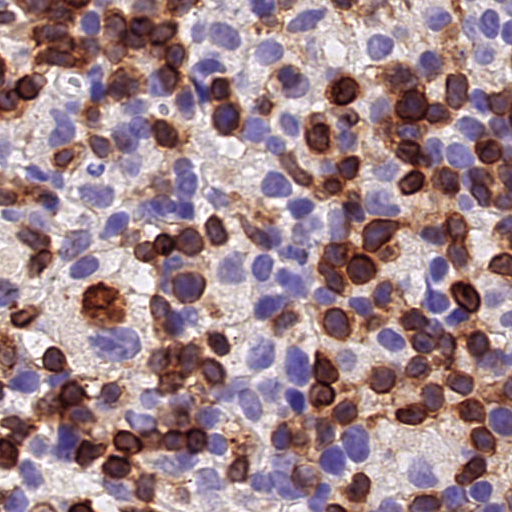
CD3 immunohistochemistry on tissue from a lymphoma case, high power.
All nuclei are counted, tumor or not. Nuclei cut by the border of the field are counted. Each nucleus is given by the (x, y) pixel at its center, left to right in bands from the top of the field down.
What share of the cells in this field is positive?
55%: 125 of 227.
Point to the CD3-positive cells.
(6, 17), (35, 4), (54, 32), (59, 57), (60, 14), (78, 2), (89, 44), (114, 27), (115, 52), (135, 39)
(141, 24), (144, 4), (163, 33), (174, 54), (179, 6), (269, 21), (341, 3), (7, 98), (30, 84), (92, 113)
(116, 89), (155, 85), (168, 76), (220, 88), (224, 117), (265, 107), (287, 75), (346, 90), (399, 76), (412, 105)
(437, 113), (456, 90), (502, 101), (64, 156), (100, 146), (164, 133), (296, 171), (319, 137), (332, 185), (348, 166)
(408, 150), (411, 181), (446, 180), (477, 173), (490, 151), (505, 175), (7, 196), (34, 237), (50, 199), (129, 236)
(144, 250), (163, 244), (190, 242), (215, 230), (255, 234), (335, 253), (355, 210), (378, 233), (432, 235), (455, 227)
(457, 253), (481, 193), (503, 201), (505, 225), (23, 316), (39, 261), (102, 303), (158, 305), (188, 286), (330, 276)
(360, 268), (383, 294), (413, 319), (464, 295), (501, 263), (7, 354), (54, 358), (157, 361), (170, 382), (173, 323)
(174, 352), (190, 358), (212, 370), (219, 343), (283, 320), (324, 368), (336, 324), (382, 378), (391, 340), (417, 365)
(424, 341), (434, 326), (446, 343), (461, 382), (476, 343), (0, 389), (15, 424), (71, 393), (82, 415), (110, 391)
(127, 441), (173, 438), (195, 440), (281, 436), (319, 395), (324, 433), (345, 411), (411, 414), (433, 395), (471, 409)
(482, 439), (508, 388), (7, 454), (42, 507), (80, 507), (88, 451), (116, 465), (145, 487), (238, 469), (304, 475)
(335, 507), (358, 487), (425, 503), (470, 469), (508, 497)
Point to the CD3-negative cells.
(89, 22), (197, 32), (225, 35), (262, 6), (268, 51), (305, 21), (378, 46), (428, 59), (438, 20), (469, 26)
(483, 57), (489, 22), (507, 32), (73, 106), (94, 72), (96, 91), (135, 106), (140, 126), (185, 103), (206, 67)
(288, 123), (296, 89), (379, 108), (471, 127), (479, 100), (498, 126), (36, 172), (57, 179), (60, 129), (95, 168)
(123, 139), (182, 164), (186, 184), (255, 129), (275, 145), (275, 185), (347, 140), (386, 169), (408, 131), (434, 148)
(459, 155), (12, 214), (38, 220), (74, 243), (98, 193), (115, 223), (163, 204), (186, 210), (217, 197), (274, 235)
(294, 254), (300, 207), (335, 223), (379, 204), (464, 201), (7, 292), (83, 266), (172, 263), (189, 314), (231, 268)
(262, 268), (264, 307), (290, 282), (323, 295), (361, 304), (435, 299), (437, 267), (456, 318), (493, 297), (506, 319)
(25, 380), (57, 379), (115, 343), (260, 351), (297, 365), (345, 359), (488, 360), (504, 357), (37, 445), (67, 437)
(140, 421), (149, 397), (208, 416), (217, 443), (250, 403), (269, 387), (295, 399), (356, 442), (500, 420), (16, 501)
(31, 471), (115, 489), (206, 478), (261, 482), (285, 485), (319, 497), (332, 459), (389, 505), (420, 472), (454, 496)
(480, 490), (493, 507)